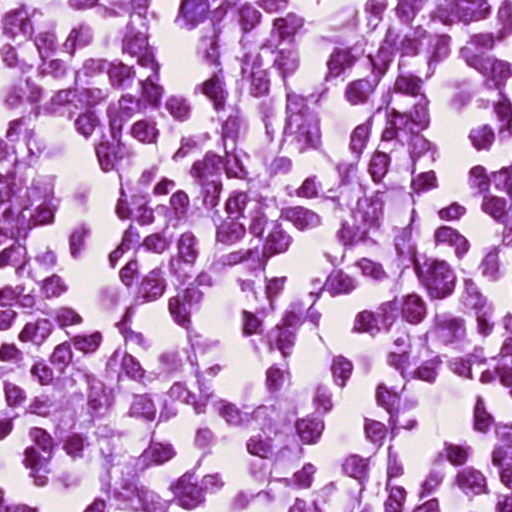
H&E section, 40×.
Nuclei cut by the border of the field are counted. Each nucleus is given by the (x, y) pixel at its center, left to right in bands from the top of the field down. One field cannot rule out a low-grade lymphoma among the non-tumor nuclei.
Tumor nuclei:
(9, 55) (14, 21) (46, 44) (77, 38) (83, 3) (140, 7) (141, 50) (193, 11) (218, 14) (248, 17)
(272, 5) (285, 28) (286, 62) (339, 62) (376, 8) (383, 54) (408, 10) (410, 45) (440, 48) (461, 11)
(486, 59) (504, 19) (14, 125) (33, 91) (57, 68) (87, 122) (93, 66) (120, 73) (151, 92) (178, 107)
(214, 91) (259, 82) (358, 91) (407, 85) (419, 113) (503, 115) (3, 150) (8, 186) (105, 155) (144, 131)
(199, 171) (230, 128) (234, 166) (279, 164) (310, 188) (358, 138) (378, 165) (391, 131) (417, 146) (424, 182)
(482, 137) (490, 179) (6, 232) (7, 213) (8, 253) (33, 218) (79, 239) (122, 209) (144, 214) (156, 242)
(179, 204) (186, 248) (211, 194) (230, 232) (236, 205) (257, 225) (275, 244) (300, 217) (347, 233) (371, 209)
(451, 211) (451, 240) (494, 206) (506, 231) (7, 318) (10, 294) (27, 301) (53, 286) (68, 317) (128, 272)
(151, 288) (193, 297) (203, 279) (274, 288) (288, 319) (341, 283) (369, 268) (388, 312) (413, 308) (438, 279)
(491, 263) (9, 352) (36, 332) (41, 373) (61, 356) (87, 342) (132, 367) (250, 322) (274, 378) (284, 342)
(341, 369) (364, 322) (399, 361) (427, 370) (449, 329) (460, 366) (484, 325) (504, 374) (506, 347) (507, 322)
(6, 425) (13, 394) (38, 407) (42, 439) (73, 445) (99, 395) (142, 406) (203, 437) (230, 413) (259, 445)
(309, 429) (322, 402) (374, 429) (386, 397) (481, 415) (506, 439) (2, 494) (7, 505) (24, 508) (31, 457)
(96, 505) (151, 500) (162, 453) (187, 491) (298, 505) (304, 476) (316, 506) (355, 466) (394, 468) (395, 499)
(428, 505) (429, 484) (456, 454) (471, 480) (498, 456) (504, 503) (505, 475)
Non-tumor nuclei:
(121, 115) (162, 186) (121, 246) (129, 327) (486, 376) (165, 413) (38, 479)
Diffuse large B-cell lymphoma.
147 of 154 nuclei (95%) belong to lymphoma cells.
The typical tumor nucleus covers about 1.7 times the area of a non-tumor nucleus.